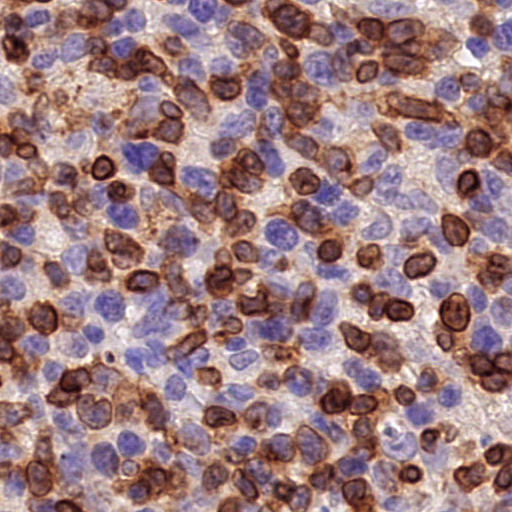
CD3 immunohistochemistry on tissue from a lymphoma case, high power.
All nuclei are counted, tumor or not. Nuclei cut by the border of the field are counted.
About 51% of the roughly 250 nuclei counted are positive.